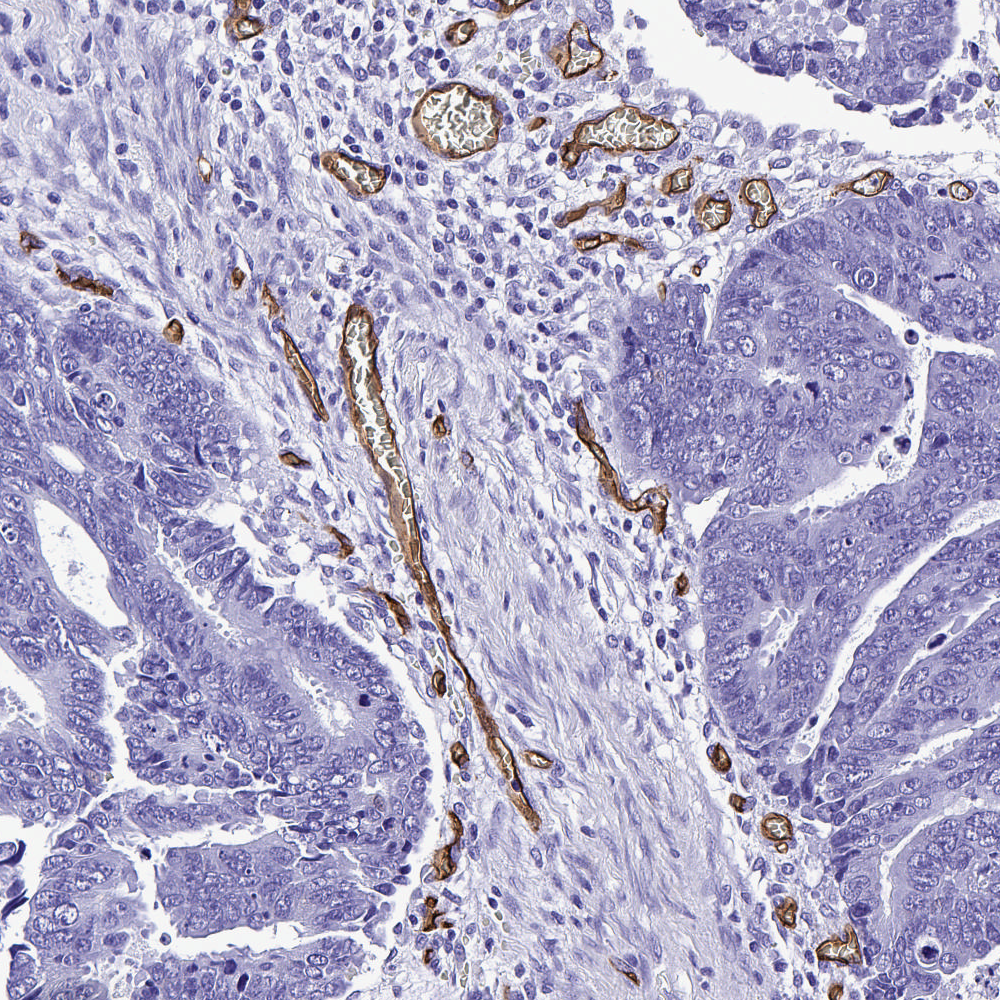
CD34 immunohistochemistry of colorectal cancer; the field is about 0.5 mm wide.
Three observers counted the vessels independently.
Vessel count, median: 46
Range across observers: 42 to 46
Microvessel density: about 180 per mm²